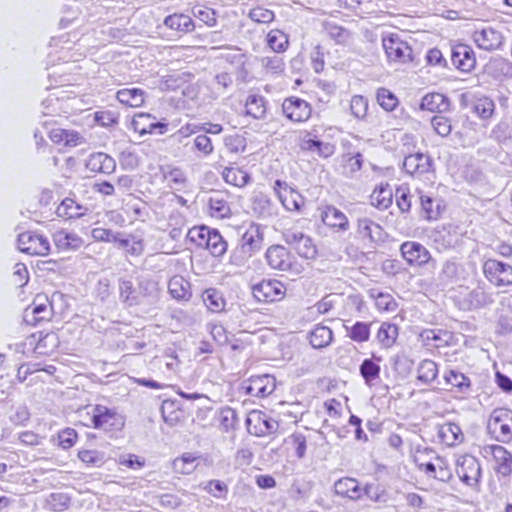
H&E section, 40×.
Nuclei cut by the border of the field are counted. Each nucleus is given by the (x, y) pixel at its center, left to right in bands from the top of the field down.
The field holds 112 nuclei.
Nuclei:
(178, 21) (204, 13) (260, 13) (277, 40) (317, 58) (336, 31) (396, 48) (435, 57) (462, 57) (488, 38)
(508, 2) (104, 118) (130, 97) (148, 123) (175, 80) (178, 103) (191, 90) (211, 127) (223, 79) (255, 105)
(275, 64) (296, 109) (359, 105) (385, 98) (435, 102) (441, 125) (484, 107) (64, 136) (100, 162) (104, 187)
(129, 158) (175, 174) (186, 130) (203, 142) (234, 142) (234, 176) (315, 144) (355, 161) (417, 162) (32, 243)
(45, 196) (66, 238) (68, 209) (101, 233) (127, 241) (199, 234) (216, 242) (219, 208) (250, 240) (288, 195)
(303, 245) (334, 217) (373, 230) (381, 195) (403, 196) (414, 252) (432, 205) (19, 274) (38, 309) (59, 302)
(127, 292) (179, 288) (212, 299) (269, 290) (282, 258) (324, 306) (385, 301) (391, 265) (498, 271) (32, 370)
(47, 343) (205, 346) (219, 334) (234, 347) (320, 337) (360, 331) (368, 368) (386, 333) (427, 369) (436, 337)
(456, 379) (503, 381) (29, 437) (66, 437) (95, 412) (113, 422) (171, 411) (225, 416) (258, 384) (260, 423)
(299, 442) (332, 407) (395, 440) (450, 433) (500, 424) (2, 466) (3, 501) (58, 500) (90, 455) (131, 459)
(169, 500) (186, 463) (216, 487) (244, 456) (264, 480) (345, 485) (375, 492) (413, 499) (431, 462) (468, 469)
(502, 458) (508, 507)